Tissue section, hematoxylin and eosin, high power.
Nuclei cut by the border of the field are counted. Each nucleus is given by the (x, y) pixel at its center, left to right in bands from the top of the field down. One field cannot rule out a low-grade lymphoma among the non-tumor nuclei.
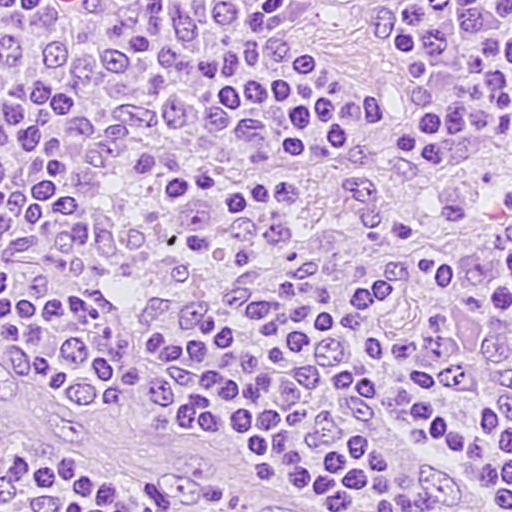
None of the 242 nuclei belongs to large-cell lymphoma.
Tumor nuclei:
None.
Non-tumor nuclei:
(6, 2), (9, 50), (17, 19), (29, 3), (44, 17), (54, 54), (93, 5), (114, 60), (138, 43), (153, 6)
(153, 24), (166, 56), (182, 24), (198, 10), (224, 12), (250, 56), (255, 21), (271, 5), (272, 22), (276, 49)
(295, 9), (383, 22), (403, 41), (412, 15), (433, 42), (438, 3), (465, 1), (470, 19), (490, 47), (503, 6)
(508, 50), (12, 113), (17, 92), (61, 104), (81, 126), (83, 68), (135, 115), (155, 84), (173, 113), (207, 68)
(216, 117), (228, 64), (228, 97), (254, 91), (276, 116), (280, 89), (298, 116), (303, 64), (303, 90), (323, 109)
(333, 87), (350, 111), (371, 109), (416, 69), (419, 96), (428, 122), (453, 121), (474, 92), (475, 65), (479, 119)
(495, 80), (502, 100), (503, 123), (1, 172), (2, 135), (18, 177), (29, 137), (36, 166), (42, 189), (50, 145)
(54, 167), (84, 181), (94, 158), (115, 132), (144, 163), (175, 187), (204, 181), (248, 129), (258, 156), (292, 145)
(318, 150), (335, 136), (358, 154), (404, 168), (405, 142), (431, 152), (456, 149), (1, 197), (4, 223), (16, 202)
(17, 248), (33, 213), (64, 205), (64, 242), (79, 232), (104, 242), (134, 238), (151, 216), (194, 215), (196, 242)
(218, 254), (236, 202), (243, 228), (259, 193), (274, 214), (277, 233), (285, 193), (364, 200), (372, 236), (401, 230)
(452, 212), (498, 242), (508, 199), (508, 232), (2, 281), (4, 307), (24, 308), (38, 286), (52, 309), (60, 263)
(76, 266), (76, 304), (93, 314), (98, 299), (153, 309), (179, 272), (191, 314), (236, 296), (241, 258), (247, 276)
(257, 309), (280, 318), (286, 289), (291, 256), (299, 313), (303, 270), (304, 287), (321, 295), (361, 299), (381, 289)
(395, 271), (424, 264), (443, 275), (501, 298), (509, 261), (9, 332), (18, 360), (33, 333), (40, 365), (57, 379)
(73, 350), (102, 368), (117, 350), (129, 376), (154, 342), (170, 352), (179, 375), (195, 350), (207, 326), (209, 378)
(223, 337), (226, 359), (247, 362), (263, 381), (268, 328), (275, 354), (296, 340), (306, 376), (323, 321), (328, 352)
(342, 379), (351, 320), (359, 369), (373, 348), (402, 350), (421, 378), (435, 321), (436, 350), (451, 375), (466, 329)
(495, 341), (501, 377), (65, 428), (80, 393), (110, 394), (159, 422), (160, 392), (185, 415), (198, 400), (207, 421)
(229, 390), (240, 420), (251, 392), (256, 444), (267, 419), (278, 440), (288, 394), (295, 417), (322, 431), (356, 446)
(358, 408), (365, 387), (393, 408), (402, 396), (419, 435), (420, 410), (437, 427), (454, 441), (488, 420), (505, 405)
(505, 440), (6, 489), (17, 468), (44, 477), (44, 503), (66, 468), (73, 507), (82, 486), (105, 493), (121, 507)
(147, 509), (156, 496), (180, 487), (196, 472), (212, 493), (233, 501), (264, 471), (290, 457), (299, 477), (322, 484)
(333, 461), (337, 501), (354, 479), (375, 462), (380, 484), (384, 506), (403, 502), (436, 488), (473, 450), (488, 475)
(503, 498), (506, 471)